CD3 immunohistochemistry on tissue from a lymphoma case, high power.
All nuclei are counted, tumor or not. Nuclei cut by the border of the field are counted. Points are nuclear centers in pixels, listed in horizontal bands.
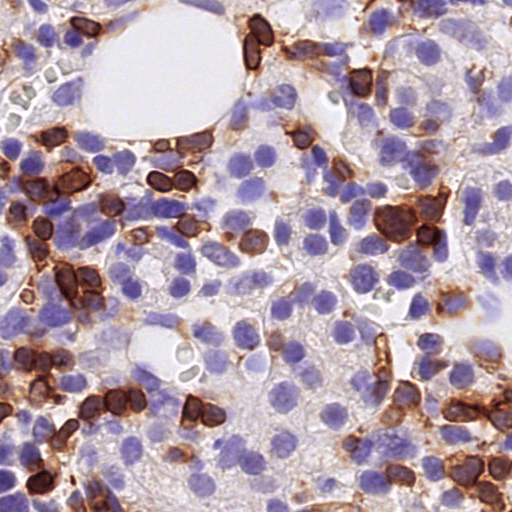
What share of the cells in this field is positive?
30% (51 positive).
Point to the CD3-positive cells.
(84, 26), (250, 51), (261, 28), (303, 48), (361, 80), (382, 87), (4, 168), (35, 188), (53, 136), (73, 180)
(158, 180), (161, 144), (184, 179), (195, 141), (301, 137), (340, 168), (17, 211), (37, 248), (42, 227), (111, 204)
(140, 236), (190, 225), (253, 241), (395, 221), (428, 235), (433, 203), (27, 295), (65, 278), (88, 275), (94, 299)
(453, 301), (26, 357), (45, 361), (62, 358), (5, 410), (40, 390), (63, 434), (90, 407), (116, 400), (136, 398)
(191, 408), (212, 414), (350, 442), (405, 395), (460, 410), (502, 414), (39, 482), (400, 474), (467, 470), (487, 492)
(499, 467)